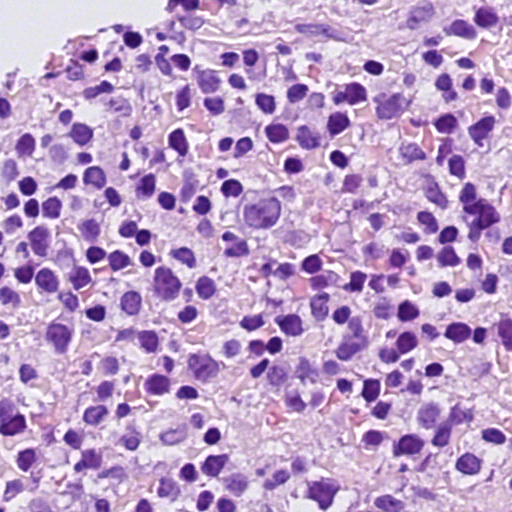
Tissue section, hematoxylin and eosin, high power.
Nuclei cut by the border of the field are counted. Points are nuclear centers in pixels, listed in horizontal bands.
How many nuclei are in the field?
The field holds 199 nuclei.
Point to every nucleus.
(89, 55), (131, 38), (160, 35), (162, 63), (163, 48), (171, 5), (180, 60), (188, 3), (190, 21), (211, 5)
(228, 57), (249, 56), (282, 49), (321, 29), (367, 1), (419, 13), (432, 57), (462, 28), (464, 62), (485, 16)
(4, 107), (65, 116), (75, 72), (98, 89), (113, 64), (119, 105), (182, 98), (208, 80), (213, 103), (235, 80)
(265, 101), (296, 92), (313, 71), (336, 123), (338, 97), (354, 92), (372, 67), (388, 107), (408, 78), (445, 87)
(445, 123), (469, 83), (487, 84), (503, 97), (9, 171), (25, 144), (27, 185), (67, 181), (81, 133), (83, 158)
(94, 176), (124, 161), (135, 132), (146, 185), (156, 157), (178, 141), (188, 185), (221, 173), (225, 143), (231, 187)
(243, 145), (276, 132), (292, 165), (306, 137), (337, 158), (351, 182), (411, 152), (427, 139), (432, 191), (443, 148)
(456, 165), (480, 128), (1, 237), (11, 200), (12, 223), (31, 207), (39, 239), (51, 207), (89, 228), (94, 253)
(112, 196), (128, 228), (142, 236), (166, 200), (184, 255), (201, 205), (205, 228), (234, 243), (261, 213), (360, 204)
(375, 220), (423, 252), (427, 220), (448, 234), (467, 194), (474, 207), (474, 230), (487, 216), (507, 244), (1, 269)
(9, 296), (23, 273), (47, 279), (68, 300), (80, 276), (96, 312), (117, 259), (130, 302), (146, 258), (165, 282)
(186, 314), (205, 286), (265, 269), (284, 271), (312, 263), (317, 282), (320, 305), (341, 313), (356, 280), (376, 282)
(384, 310), (396, 258), (407, 310), (442, 288), (447, 256), (464, 294), (473, 261), (489, 282), (3, 329), (26, 373)
(58, 335), (86, 367), (109, 366), (126, 333), (147, 339), (167, 364), (203, 366), (231, 347), (251, 322), (256, 347)
(259, 367), (273, 344), (276, 375), (290, 324), (303, 369), (330, 367), (347, 350), (355, 325), (388, 355), (393, 378)
(406, 341), (407, 363), (430, 330), (433, 369), (457, 331), (479, 333), (505, 332), (5, 409), (13, 425), (74, 437)
(95, 413), (104, 389), (121, 410), (131, 442), (156, 384), (174, 435), (186, 392), (197, 420), (212, 435), (293, 400)
(317, 398), (343, 385), (371, 389), (372, 437), (380, 409), (410, 443), (414, 385), (427, 416), (442, 435), (459, 415)
(493, 434), (13, 486), (25, 458), (39, 505), (87, 460), (102, 505), (112, 472), (143, 506), (165, 486), (187, 470)
(204, 499), (213, 463), (225, 504), (236, 483), (280, 475), (299, 464), (323, 490), (388, 503), (468, 463)